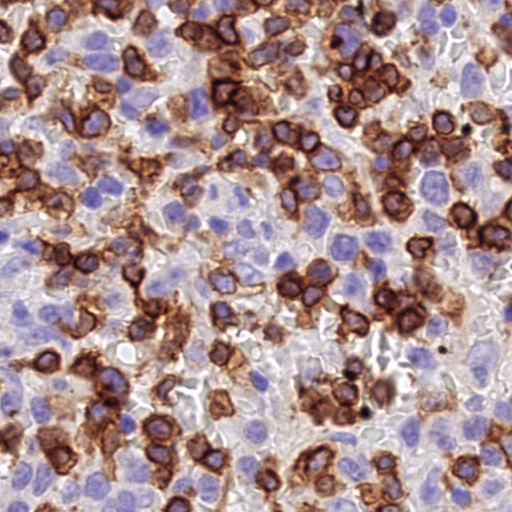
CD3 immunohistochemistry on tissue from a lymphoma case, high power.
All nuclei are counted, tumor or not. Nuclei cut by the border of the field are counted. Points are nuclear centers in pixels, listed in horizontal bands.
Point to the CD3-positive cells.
(3, 32); (32, 38); (109, 7); (133, 62); (144, 23); (179, 5); (190, 31); (209, 39); (226, 28); (245, 7)
(263, 2); (265, 53); (277, 24); (296, 47); (298, 5); (346, 40); (348, 13); (363, 56); (375, 61); (383, 23)
(506, 19); (11, 93); (20, 68); (34, 85); (66, 117); (94, 122); (101, 84); (219, 67); (224, 90); (229, 123)
(295, 87); (335, 92); (345, 115); (346, 71); (356, 97); (372, 89); (389, 76); (442, 122); (480, 112); (26, 177)
(29, 151); (145, 167); (238, 156); (260, 161); (263, 139); (282, 165); (286, 131); (306, 187); (308, 140); (325, 158)
(376, 136); (381, 163); (402, 149); (418, 132); (429, 156); (453, 147); (504, 168); (60, 200); (62, 254); (121, 244)
(288, 199); (360, 206); (396, 204); (418, 246); (462, 215); (493, 234); (508, 211); (61, 277); (86, 262); (132, 273)
(155, 306); (220, 310); (224, 282); (289, 288); (311, 295); (319, 272); (386, 298); (405, 299); (47, 361); (83, 324)
(86, 365); (112, 379); (140, 329); (174, 335); (218, 354); (235, 359); (272, 333); (354, 365); (355, 321); (410, 320)
(97, 412); (110, 438); (126, 423); (157, 428); (164, 387); (197, 447); (220, 403); (343, 414); (344, 394); (382, 392)
(433, 400); (495, 432); (507, 445); (62, 458); (157, 454); (161, 477); (176, 505); (216, 458); (268, 480); (320, 461)
(325, 486); (371, 492); (384, 462); (390, 507); (393, 486); (466, 468)
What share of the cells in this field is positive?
59% (116 positive).